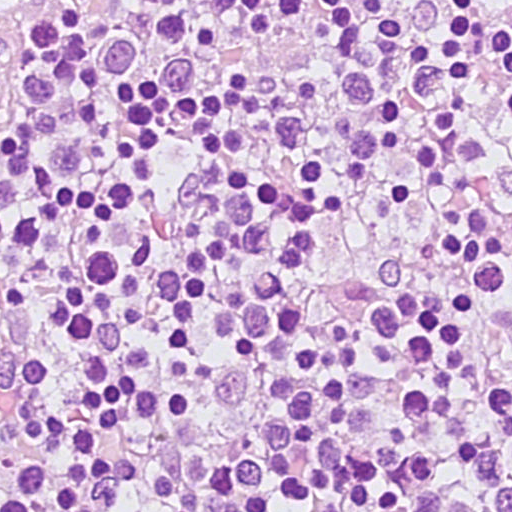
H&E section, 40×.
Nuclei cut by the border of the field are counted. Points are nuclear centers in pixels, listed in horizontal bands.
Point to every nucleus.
(26, 56); (43, 34); (48, 55); (69, 17); (72, 46); (98, 30); (118, 57); (138, 24); (170, 26); (204, 35)
(220, 4); (248, 2); (259, 22); (288, 5); (321, 30); (329, 1); (340, 16); (347, 38); (371, 5); (384, 43)
(389, 27); (418, 53); (424, 15); (450, 47); (458, 24); (460, 2); (476, 29); (477, 46); (499, 40); (508, 61)
(38, 88); (45, 123); (63, 70); (87, 111); (88, 76); (124, 92); (139, 113); (147, 88); (159, 104); (176, 74)
(186, 104); (200, 124); (210, 104); (230, 97); (236, 81); (251, 104); (266, 84); (275, 103); (305, 89); (342, 127)
(357, 87); (384, 65); (389, 110); (410, 102); (426, 79); (443, 119); (457, 69); (457, 101); (510, 102); (8, 146)
(17, 163); (23, 135); (41, 177); (66, 158); (96, 150); (103, 130); (124, 149); (140, 167); (147, 138); (189, 190)
(211, 141); (211, 174); (231, 139); (237, 178); (289, 128); (310, 171); (355, 171); (362, 144); (388, 138); (425, 155)
(435, 177); (446, 143); (461, 183); (469, 148); (481, 186); (506, 181); (6, 193); (25, 232); (48, 211); (48, 241)
(64, 196); (84, 200); (92, 232); (102, 211); (120, 195); (141, 251); (146, 198); (158, 224); (191, 230); (215, 250)
(221, 230); (234, 241); (238, 208); (255, 237); (266, 192); (281, 205); (301, 239); (302, 210); (307, 193); (332, 202)
(382, 208); (399, 192); (426, 250); (450, 244); (451, 216); (470, 251); (476, 221); (492, 244); (10, 260); (13, 296)
(34, 270); (59, 312); (64, 273); (74, 295); (101, 267); (101, 301); (129, 284); (131, 314); (168, 284); (181, 310)
(193, 287); (195, 260); (235, 300); (254, 319); (265, 285); (287, 319); (290, 257); (356, 290); (390, 272); (406, 304)
(430, 303); (461, 302); (488, 275); (501, 319); (6, 369); (18, 323); (33, 371); (79, 325); (95, 369); (108, 335)
(136, 357); (149, 325); (177, 339); (178, 368); (202, 370); (223, 323); (243, 345); (275, 348); (306, 357); (326, 359)
(338, 332); (346, 357); (381, 352); (383, 321); (419, 349); (427, 320); (441, 379); (450, 332); (453, 358); (469, 376)
(7, 431); (33, 428); (51, 442); (53, 423); (83, 441); (90, 398); (107, 418); (110, 393); (125, 385); (144, 400)
(177, 403); (186, 435); (232, 387); (238, 446); (276, 434); (280, 388); (299, 406); (302, 432); (332, 388); (337, 413)
(357, 419); (360, 384); (395, 434); (414, 404); (441, 405); (454, 427); (500, 401); (507, 426); (6, 462); (13, 507)
(30, 478); (65, 497); (76, 472); (98, 467); (105, 488); (122, 469); (162, 486); (170, 461); (188, 503); (194, 468)
(220, 479); (248, 472); (254, 505); (278, 463); (293, 487); (318, 479); (328, 453); (340, 477); (357, 493); (362, 469)
(387, 456); (387, 499); (400, 476); (419, 465); (426, 501); (458, 506); (467, 451); (487, 467); (504, 500)
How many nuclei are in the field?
The field holds 229 nuclei.